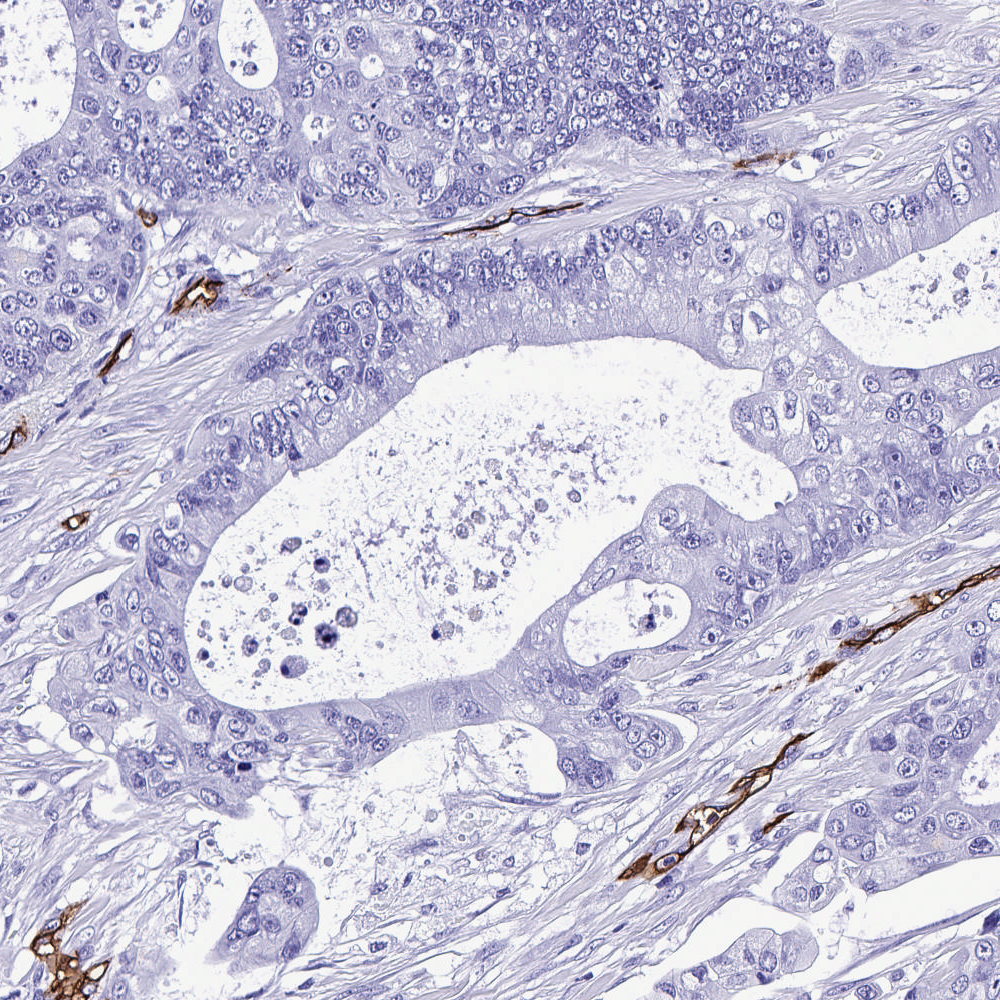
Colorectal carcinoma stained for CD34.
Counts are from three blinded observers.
The field holds about 13 CD34-positive vessels, or roughly 50 per mm². The observers' counts ran from 10 to 17.